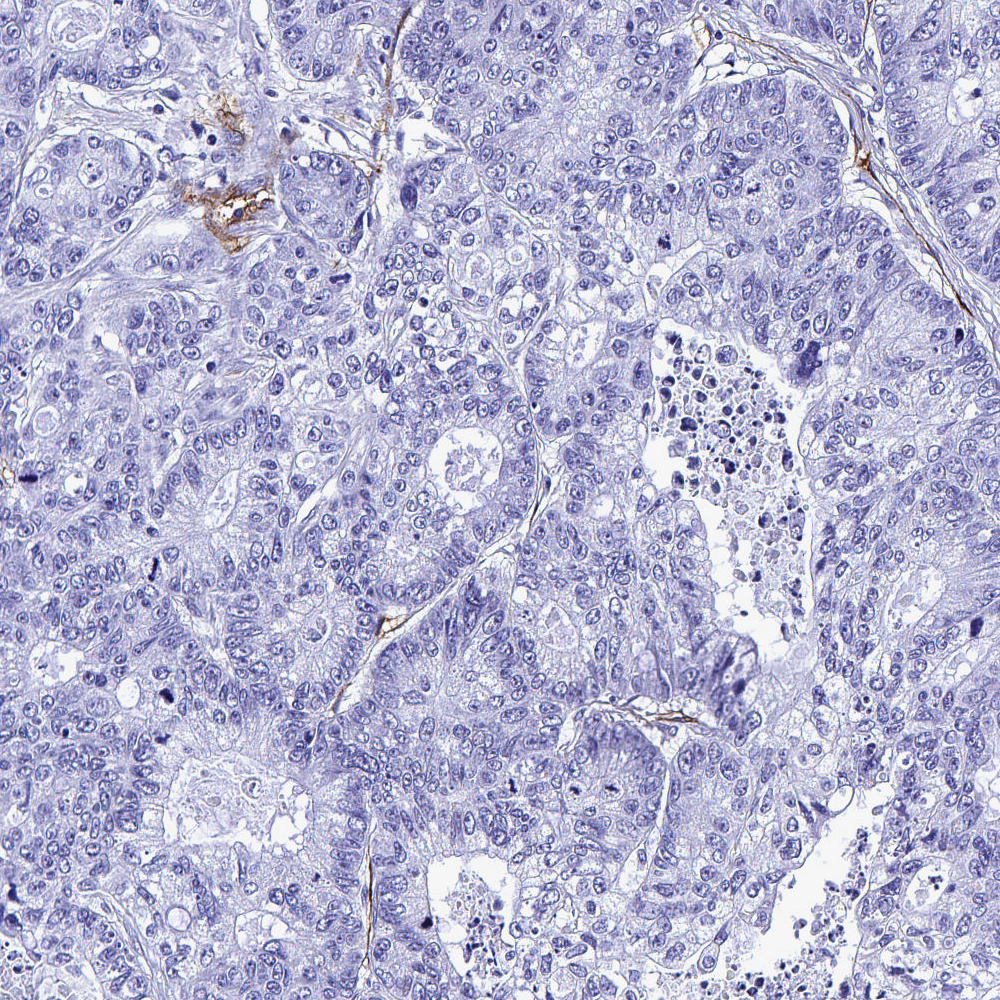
Colorectal carcinoma stained for CD34.
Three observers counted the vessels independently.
Vessel count, median: 6
Range across observers: 4 to 11
Microvessel density: about 20 per mm²